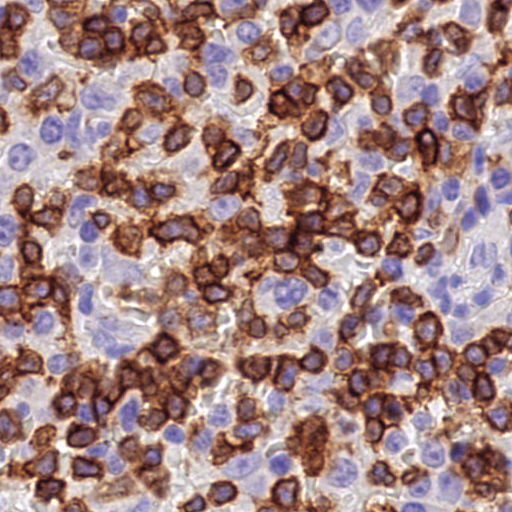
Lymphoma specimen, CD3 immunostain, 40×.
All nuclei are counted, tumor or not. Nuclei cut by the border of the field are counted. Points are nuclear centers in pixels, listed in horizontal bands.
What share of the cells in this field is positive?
60% (140 positive).
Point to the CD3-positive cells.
(7, 43); (15, 21); (61, 17); (89, 47); (96, 24); (113, 40); (141, 31); (151, 12); (154, 46); (188, 35)
(196, 10); (259, 2); (259, 52); (288, 19); (314, 13); (384, 54); (410, 31); (431, 59); (454, 33); (498, 16)
(2, 120); (49, 91); (131, 119); (152, 99); (194, 83); (243, 90); (283, 105); (301, 90); (314, 123); (339, 89)
(364, 79); (381, 105); (415, 113); (464, 107); (501, 93); (86, 179); (116, 185); (162, 191); (178, 137); (212, 134)
(224, 154); (225, 182); (277, 158); (298, 155); (383, 135); (389, 185); (399, 149); (427, 146); (444, 151); (23, 198)
(31, 251); (46, 217); (57, 198); (101, 219); (129, 238); (139, 197); (177, 229); (249, 218); (274, 235); (302, 244)
(310, 194); (312, 221); (369, 244); (378, 199); (399, 245); (409, 205); (424, 253); (40, 289); (59, 294); (169, 319)
(175, 283); (203, 275); (215, 293); (220, 266); (245, 310); (285, 260); (296, 318); (313, 275); (363, 292); (372, 314)
(406, 296); (13, 328); (29, 361); (129, 375); (145, 357); (148, 383); (165, 348); (178, 379); (192, 364); (211, 371)
(256, 367); (257, 327); (280, 329); (285, 373); (313, 360); (343, 359); (348, 327); (358, 383); (381, 356); (401, 357)
(423, 368); (427, 329); (442, 361); (465, 372); (476, 353); (492, 345); (501, 335); (2, 390); (6, 426); (44, 433)
(65, 403); (81, 436); (87, 388); (102, 406); (129, 447); (154, 419); (175, 405); (247, 409); (349, 400); (373, 404)
(373, 429); (394, 410); (458, 388); (483, 387); (498, 418); (46, 463); (48, 487); (73, 507); (85, 467); (153, 456)
(195, 504); (221, 450); (222, 491); (266, 509); (285, 492); (382, 471); (382, 508); (409, 476); (474, 467); (484, 490)